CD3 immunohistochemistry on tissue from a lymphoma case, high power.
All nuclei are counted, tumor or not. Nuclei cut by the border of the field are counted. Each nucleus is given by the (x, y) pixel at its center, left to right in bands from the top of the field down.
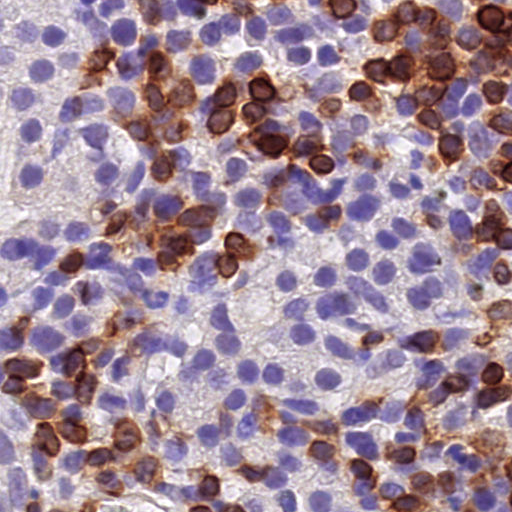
35% of the counted nuclei are positive (79 positive).
Positive:
(98, 61); (149, 11); (341, 7); (385, 30); (407, 12); (428, 19); (467, 37); (481, 63); (490, 18); (494, 44)
(153, 97); (158, 65); (182, 94); (220, 121); (224, 95); (253, 112); (261, 89); (358, 91); (375, 69); (401, 67)
(428, 119); (431, 92); (442, 66); (493, 90); (499, 119); (139, 129); (170, 164); (176, 131); (271, 143); (306, 144)
(321, 163); (450, 146); (506, 149); (506, 173); (107, 206); (116, 222); (181, 243); (198, 217); (239, 245); (328, 212)
(433, 220); (487, 228); (493, 207); (504, 238); (71, 262); (130, 318); (167, 259); (227, 265); (499, 309); (501, 271)
(21, 325); (23, 367); (72, 361); (371, 338); (425, 339); (454, 383); (492, 374); (14, 385); (45, 439); (72, 430)
(85, 386); (125, 433); (325, 426); (485, 441); (488, 396); (98, 456); (109, 483); (147, 469); (199, 507); (209, 486)
(232, 507); (252, 472); (322, 450); (360, 468); (402, 454); (406, 502); (421, 480); (446, 480); (478, 481)